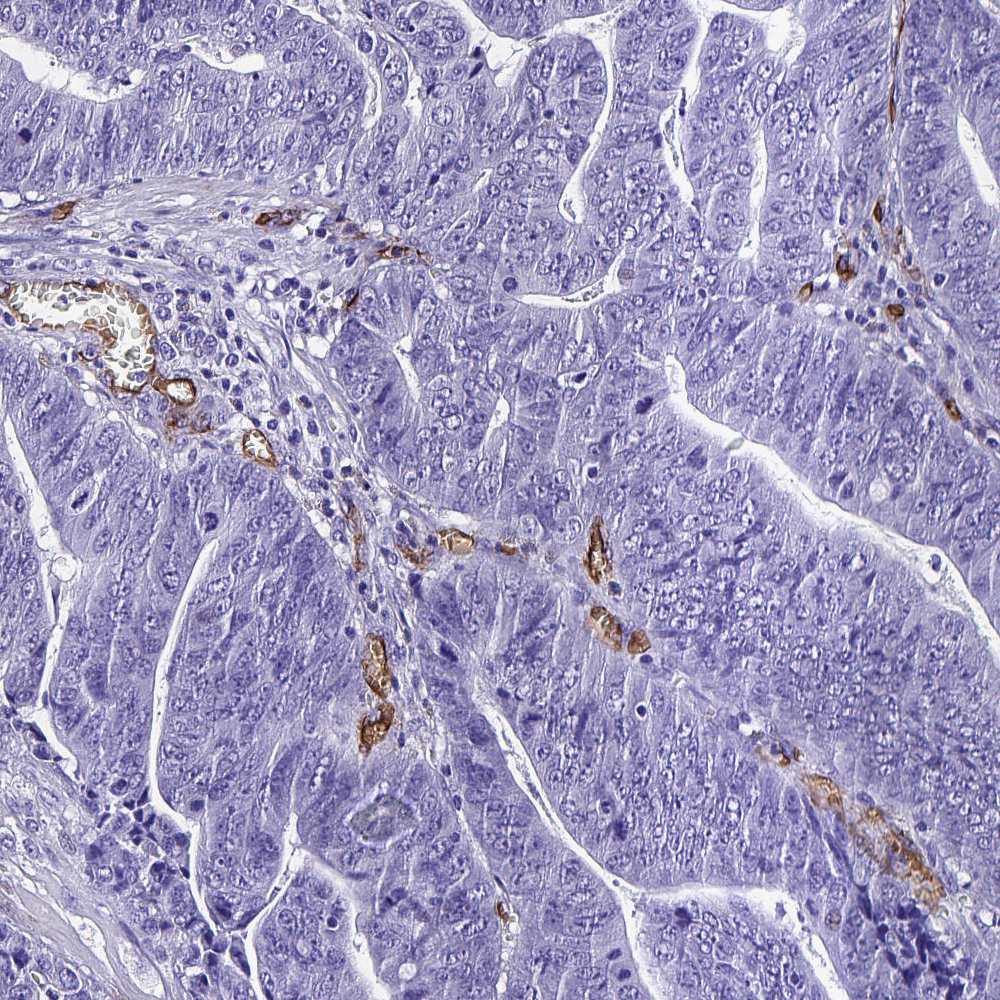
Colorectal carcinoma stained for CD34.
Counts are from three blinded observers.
The field holds about 24 CD34-positive vessels, or roughly 100 per mm². The observers' counts ran from 10 to 25.